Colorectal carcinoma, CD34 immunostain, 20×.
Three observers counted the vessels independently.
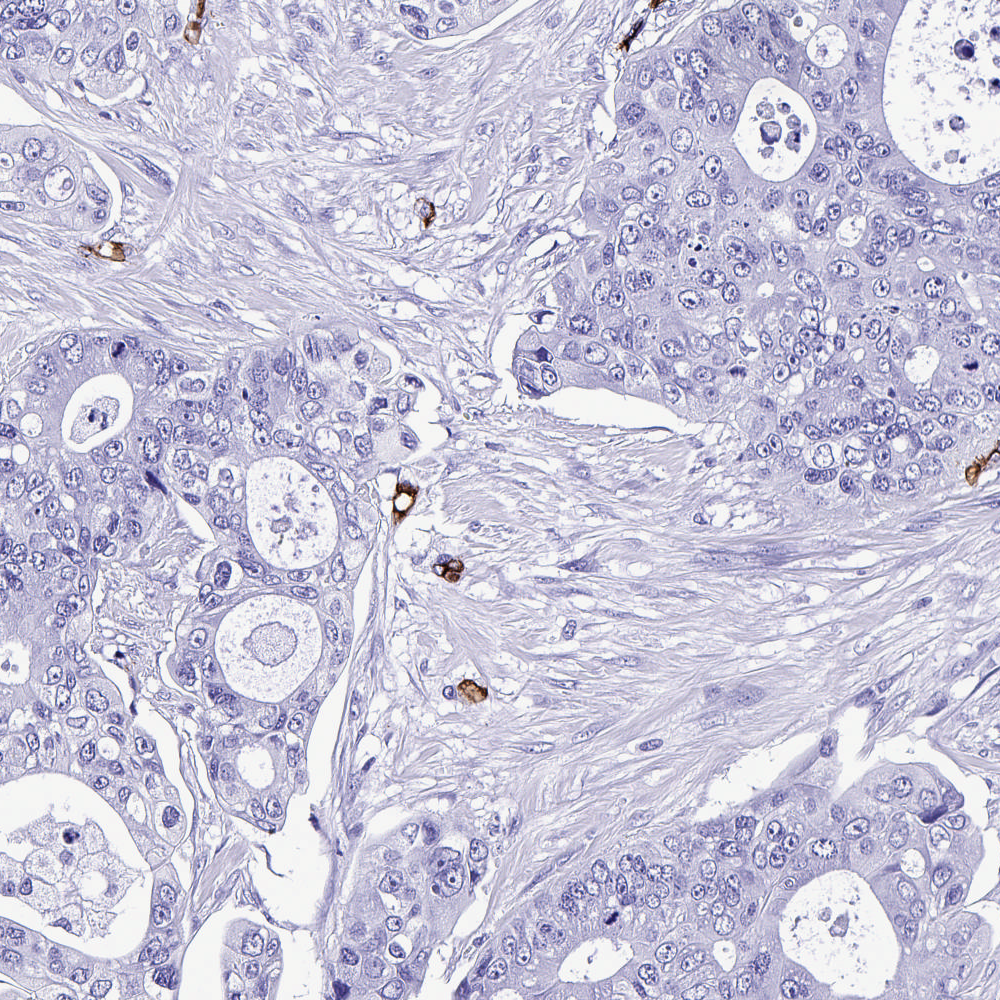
The field holds about 8 CD34-positive vessels, or roughly 30 per mm². The observers' counts ran from 7 to 8.